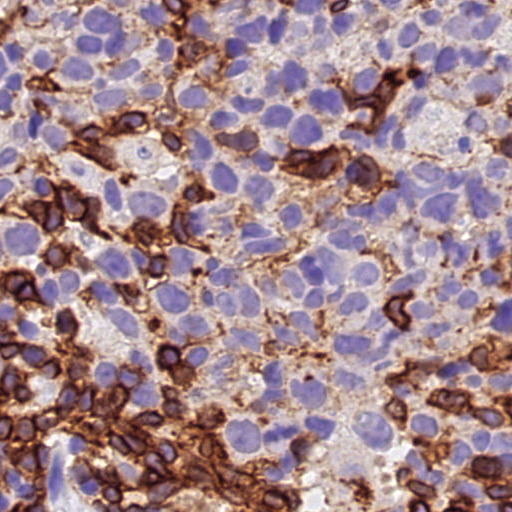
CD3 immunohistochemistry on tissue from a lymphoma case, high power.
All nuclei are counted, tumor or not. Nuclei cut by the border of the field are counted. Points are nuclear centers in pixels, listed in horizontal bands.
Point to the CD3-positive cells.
(173, 4), (179, 21), (198, 46), (338, 5), (41, 83), (130, 119), (208, 68), (362, 114), (384, 91), (91, 132)
(101, 155), (171, 140), (239, 140), (297, 155), (323, 163), (363, 172), (506, 145), (36, 210), (53, 217), (71, 203)
(93, 216), (146, 231), (179, 228), (198, 192), (14, 282), (28, 293), (55, 256), (128, 291), (156, 265), (396, 310)
(8, 349), (9, 383), (33, 354), (51, 368), (65, 321), (69, 348), (77, 371), (167, 357), (181, 374), (479, 357)
(5, 427), (22, 392), (25, 428), (48, 419), (67, 396), (85, 399), (110, 402), (119, 444), (133, 441), (147, 417)
(169, 392), (171, 408), (186, 439), (206, 445), (209, 417), (300, 446), (398, 408), (452, 399), (488, 416), (508, 405)
(26, 460), (34, 507), (42, 456), (80, 470), (99, 506), (114, 493), (114, 508), (134, 508), (151, 478), (155, 463)
(163, 490), (166, 450), (197, 473), (231, 496), (234, 476), (274, 498), (289, 494), (403, 475), (420, 488), (420, 506)
(428, 454), (441, 448), (452, 509), (463, 503), (485, 465), (499, 491), (506, 507)
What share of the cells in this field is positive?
36% (87 positive).